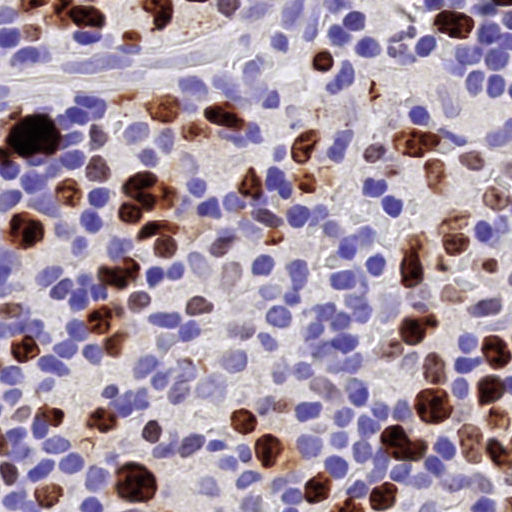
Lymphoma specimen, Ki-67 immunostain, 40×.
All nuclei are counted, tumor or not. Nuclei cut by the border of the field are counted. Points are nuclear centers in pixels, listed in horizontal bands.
Positive:
(32, 31) (33, 3) (59, 13) (86, 15) (131, 36) (158, 10) (195, 0) (226, 5) (323, 61) (453, 23)
(503, 2) (164, 108) (225, 115) (4, 153) (32, 135) (68, 191) (96, 137) (98, 169) (141, 187) (196, 131)
(251, 182) (304, 179) (305, 144) (374, 151) (414, 140) (434, 173) (472, 159) (25, 230) (129, 212) (155, 228)
(164, 247) (222, 246) (267, 217) (274, 237) (453, 220) (455, 243) (495, 198) (9, 310) (99, 319) (112, 277)
(130, 267) (137, 300) (199, 306) (230, 275) (411, 268) (419, 306) (451, 295) (490, 265) (23, 349) (115, 343)
(391, 349) (415, 327) (434, 367) (495, 351) (2, 443) (21, 413) (49, 414) (100, 419) (151, 431) (241, 421)
(283, 405) (402, 443) (433, 405) (469, 442) (489, 389) (497, 417) (8, 473) (47, 494) (136, 482) (267, 450)
(317, 488) (347, 505) (382, 495) (497, 452) (507, 504)
Ki-67-positive nuclei: 75 (30% of all counted)